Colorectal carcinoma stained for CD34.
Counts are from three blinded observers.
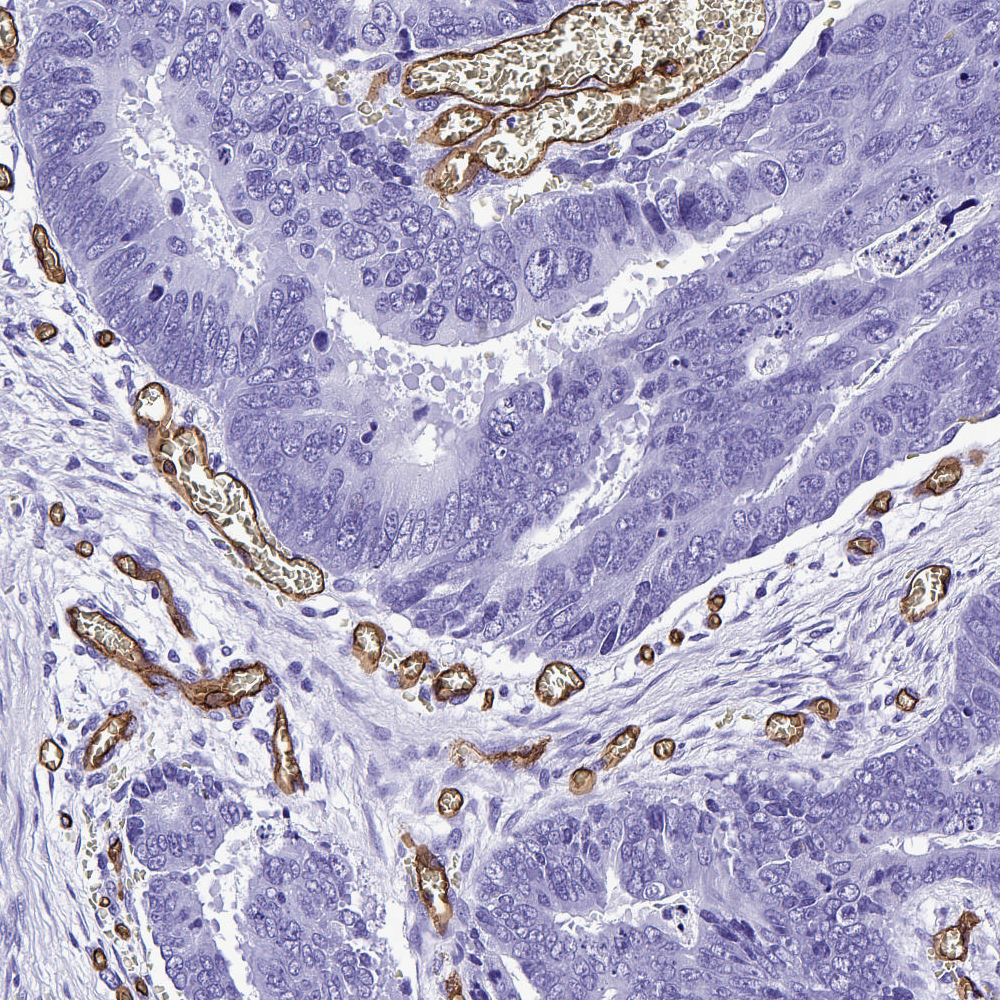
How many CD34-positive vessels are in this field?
About 46 (median of the three counts; range 42 to 51).